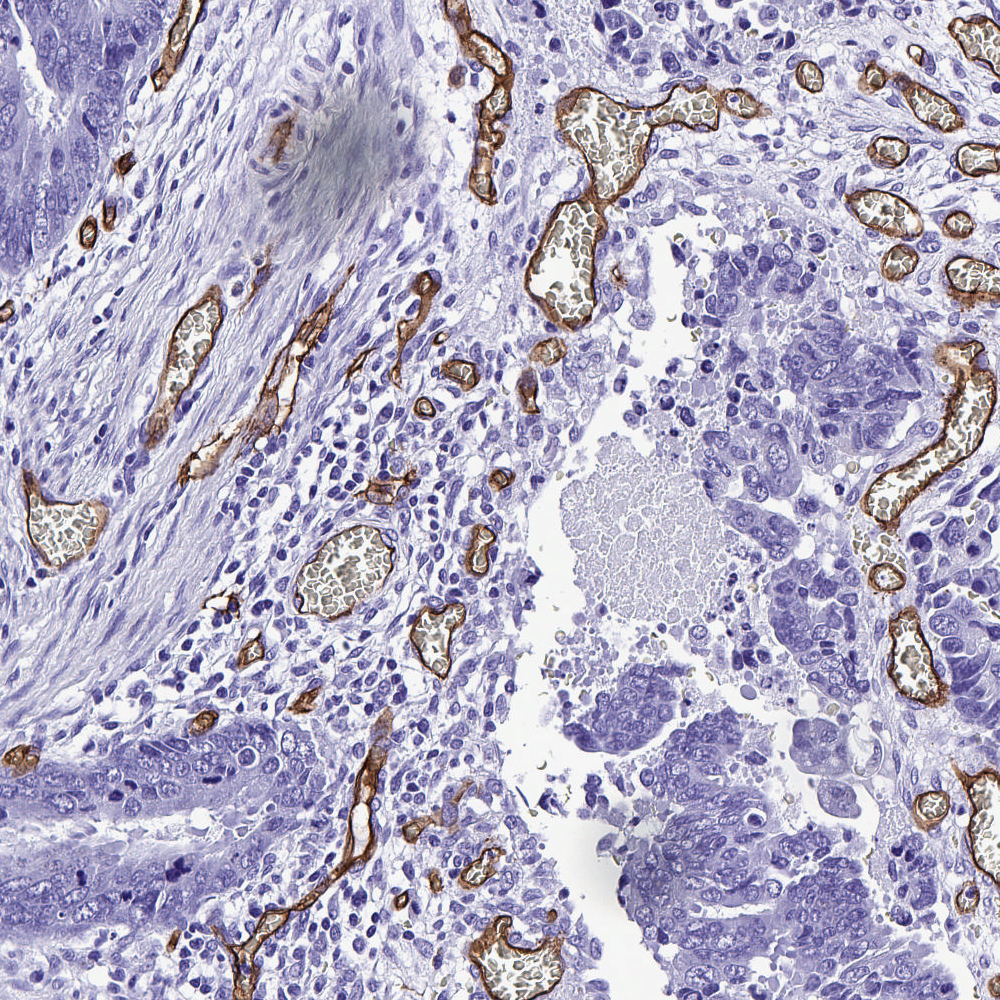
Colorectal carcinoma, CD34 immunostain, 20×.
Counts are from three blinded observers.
Vessel count, median: 58
Range across observers: 56 to 61
Microvessel density: about 230 per mm²